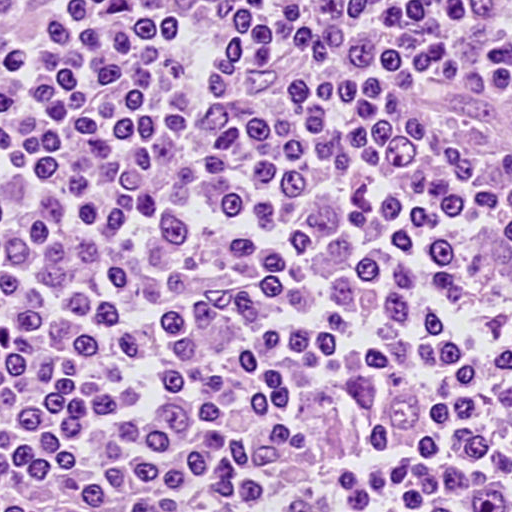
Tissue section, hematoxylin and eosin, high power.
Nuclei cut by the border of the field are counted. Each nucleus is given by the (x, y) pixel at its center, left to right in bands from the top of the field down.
The field holds 245 nuclei.
Nuclei:
(2, 43) (3, 4) (14, 59) (48, 61) (57, 31) (73, 59) (76, 8) (88, 36) (97, 62) (117, 5)
(121, 43) (144, 27) (149, 54) (151, 2) (168, 26) (185, 2) (225, 7) (233, 51) (242, 20) (255, 2)
(261, 34) (262, 55) (283, 28) (291, 11) (302, 37) (318, 50) (332, 35) (333, 7) (356, 6) (362, 52)
(390, 59) (391, 15) (408, 40) (414, 9) (421, 60) (433, 27) (435, 51) (454, 8) (480, 5) (501, 54)
(4, 102) (26, 125) (43, 92) (56, 109) (66, 78) (75, 99) (85, 125) (107, 109) (108, 73) (134, 99)
(141, 77) (145, 125) (174, 68) (176, 122) (179, 100) (214, 117) (215, 84) (225, 67) (241, 106) (259, 81)
(280, 126) (298, 91) (314, 118) (324, 90) (347, 89) (364, 109) (370, 87) (390, 103) (404, 79) (450, 68)
(472, 82) (478, 108) (501, 77) (3, 139) (17, 158) (30, 145) (45, 166) (50, 140) (77, 183) (81, 164)
(100, 147) (109, 169) (123, 128) (130, 179) (142, 158) (163, 149) (185, 175) (214, 165) (216, 187) (225, 138)
(258, 128) (264, 171) (292, 184) (293, 148) (324, 148) (341, 161) (357, 136) (369, 155) (380, 131) (400, 151)
(414, 128) (418, 182) (438, 187) (452, 155) (463, 168) (507, 162) (17, 250) (39, 231) (51, 210) (55, 252)
(86, 213) (87, 250) (115, 218) (124, 202) (127, 245) (146, 203) (172, 229) (179, 193) (231, 204) (241, 247)
(262, 210) (299, 239) (323, 220) (338, 251) (357, 218) (361, 198) (390, 207) (401, 240) (418, 217) (441, 251)
(452, 204) (486, 199) (508, 231) (7, 283) (29, 319) (34, 297) (50, 275) (78, 303) (106, 313) (117, 276)
(152, 292) (178, 282) (190, 264) (203, 314) (218, 297) (245, 305) (270, 286) (274, 263) (294, 296) (341, 291)
(367, 269) (396, 307) (402, 276) (442, 278) (454, 292) (474, 264) (1, 377) (4, 338) (15, 363) (23, 345)
(46, 369) (68, 366) (85, 344) (114, 374) (129, 344) (171, 322) (172, 380) (184, 349) (194, 374) (214, 382)
(248, 360) (270, 338) (272, 379) (299, 339) (309, 358) (326, 342) (336, 322) (376, 358) (398, 353) (426, 354)
(432, 323) (450, 353) (466, 373) (497, 323) (504, 359) (4, 438) (7, 396) (30, 418) (48, 441) (53, 402)
(64, 385) (70, 425) (76, 407) (88, 388) (103, 404) (129, 431) (157, 440) (174, 416) (208, 411) (213, 440)
(260, 402) (278, 434) (280, 397) (298, 439) (361, 390) (379, 438) (404, 410) (427, 447) (438, 412) (461, 436)
(464, 407) (476, 446) (506, 397) (2, 463) (13, 509) (23, 455) (38, 467) (64, 459) (70, 484) (93, 495)
(112, 450) (114, 476) (138, 508) (145, 472) (167, 505) (174, 478) (195, 462) (222, 487) (224, 470) (238, 451)
(249, 490) (264, 455) (300, 506) (347, 479) (357, 498) (376, 478) (398, 474) (411, 498) (420, 470) (429, 486)
(439, 509) (455, 479) (478, 477) (489, 502) (502, 461)